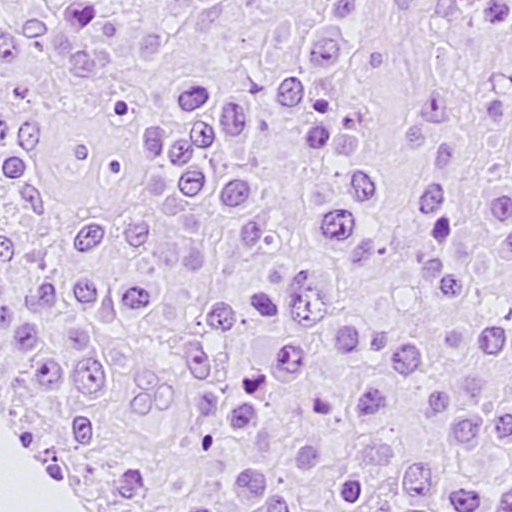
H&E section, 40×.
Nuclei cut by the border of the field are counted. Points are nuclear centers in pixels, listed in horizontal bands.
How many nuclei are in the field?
The field holds 100 nuclei.
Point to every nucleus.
(6, 46); (33, 27); (61, 43); (80, 63); (84, 14); (108, 29); (150, 42); (323, 51); (342, 7); (374, 58)
(495, 11); (20, 90); (119, 107); (192, 97); (231, 117); (289, 91); (320, 105); (347, 122); (433, 107); (494, 110)
(3, 129); (12, 166); (27, 135); (80, 151); (113, 165); (152, 140); (179, 151); (190, 182); (201, 134); (316, 136)
(342, 145); (361, 185); (414, 137); (442, 154); (4, 246); (31, 197); (87, 236); (136, 232); (173, 204); (234, 192)
(249, 232); (268, 239); (337, 224); (361, 248); (430, 198); (440, 228); (501, 207); (4, 316); (31, 304); (45, 294)
(84, 289); (106, 311); (135, 297); (193, 258); (220, 316); (262, 303); (274, 276); (298, 278); (308, 306); (431, 267)
(449, 284); (25, 336); (47, 372); (76, 339); (88, 375); (145, 379); (196, 360); (252, 383); (289, 358); (345, 338)
(377, 341); (405, 358); (453, 338); (473, 383); (491, 339); (25, 438); (81, 429); (140, 403); (163, 397); (206, 402)
(206, 441); (241, 415); (261, 440); (320, 405); (369, 400); (437, 400); (466, 429); (503, 425); (48, 454); (53, 470)
(125, 490); (132, 477); (251, 481); (276, 504); (305, 456); (350, 490); (378, 454); (417, 478); (463, 499); (505, 502)